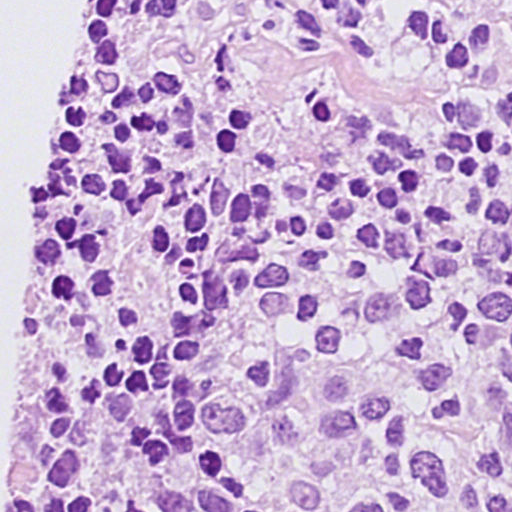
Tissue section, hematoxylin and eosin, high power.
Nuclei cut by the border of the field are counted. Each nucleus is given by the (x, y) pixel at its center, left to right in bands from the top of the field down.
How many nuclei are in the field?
The field holds 164 nuclei.
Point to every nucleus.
(97, 30); (104, 7); (106, 52); (135, 6); (161, 7); (185, 54); (219, 58); (267, 23); (307, 22); (309, 43)
(329, 3); (347, 15); (360, 45); (418, 23); (437, 32); (457, 56); (479, 37); (75, 115); (77, 84); (107, 80)
(107, 116); (123, 98); (142, 121); (145, 92); (161, 126); (166, 82); (184, 112); (222, 83); (239, 118); (310, 95)
(320, 110); (357, 126); (448, 110); (468, 115); (504, 108); (55, 184); (58, 162); (69, 141); (69, 176); (92, 183)
(116, 158); (119, 189); (121, 131); (150, 164); (150, 188); (177, 178); (184, 138); (225, 139); (259, 190); (264, 159)
(294, 191); (326, 180); (358, 187); (382, 161); (391, 140); (408, 180); (413, 153); (443, 162); (458, 142); (467, 165)
(484, 140); (492, 174); (503, 148); (38, 193); (47, 252); (66, 226); (78, 209); (88, 247); (132, 206); (159, 238)
(173, 253); (176, 198); (194, 217); (196, 242); (218, 196); (240, 207); (243, 253); (260, 210); (280, 226); (296, 225)
(324, 229); (340, 208); (368, 234); (387, 196); (395, 244); (402, 214); (437, 214); (450, 244); (473, 199); (487, 241)
(497, 211); (505, 246); (62, 287); (77, 319); (101, 282); (127, 315); (178, 319); (185, 265); (187, 292); (213, 291)
(239, 279); (271, 275); (273, 303); (306, 306); (310, 258); (355, 268); (376, 306); (417, 291); (420, 265); (443, 265)
(456, 314); (496, 305); (31, 324); (58, 370); (94, 346); (112, 374); (120, 344); (136, 381); (142, 349); (159, 370)
(162, 351); (185, 349); (259, 372); (300, 354); (327, 339); (409, 347); (434, 375); (470, 331); (56, 400); (59, 426)
(76, 435); (90, 391); (120, 406); (139, 434); (160, 384); (172, 433); (181, 384); (183, 414); (205, 384); (221, 418)
(335, 388); (338, 423); (374, 408); (394, 430); (451, 405); (23, 505); (46, 453); (55, 505); (64, 468); (79, 504)
(131, 506); (154, 450); (171, 501); (209, 462); (213, 501); (231, 485); (304, 494); (366, 507); (391, 462); (396, 500)
(429, 471); (468, 496); (489, 463); (497, 503)